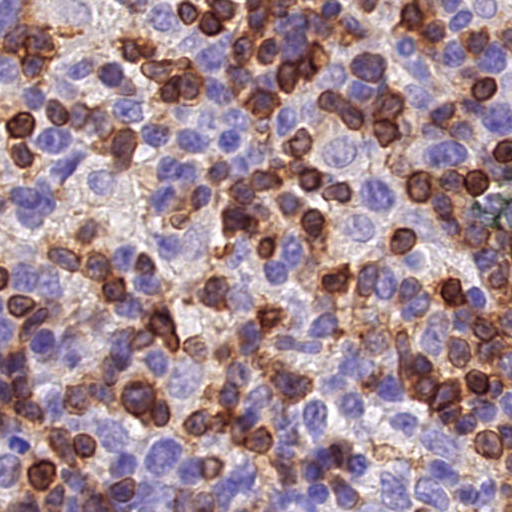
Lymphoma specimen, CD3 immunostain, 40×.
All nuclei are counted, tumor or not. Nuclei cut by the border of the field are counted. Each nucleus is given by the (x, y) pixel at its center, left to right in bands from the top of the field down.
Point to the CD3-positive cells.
(16, 38), (39, 38), (145, 48), (186, 12), (209, 24), (223, 8), (242, 50), (252, 4), (256, 19), (267, 51)
(280, 6), (321, 28), (330, 8), (353, 26), (411, 16), (435, 31), (477, 41), (507, 37), (20, 124), (33, 65)
(56, 112), (79, 115), (102, 122), (111, 74), (126, 87), (157, 70), (170, 89), (189, 84), (239, 74), (261, 100)
(287, 76), (306, 68), (339, 108), (367, 66), (390, 105), (442, 113), (484, 88), (21, 154), (123, 147), (219, 171)
(263, 180), (276, 163), (296, 165), (299, 142), (309, 178), (336, 191), (384, 131), (419, 185), (451, 180), (476, 181)
(503, 150), (87, 231), (178, 221), (200, 196), (235, 218), (240, 194), (266, 247), (287, 202), (313, 222), (401, 241)
(441, 204), (449, 225), (476, 233), (3, 277), (19, 304), (64, 258), (97, 266), (114, 289), (144, 265), (216, 290)
(268, 318), (333, 281), (408, 289), (452, 290), (496, 279), (504, 266), (13, 362), (32, 323), (109, 372), (121, 348)
(158, 330), (194, 347), (236, 374), (248, 339), (284, 343), (373, 342), (402, 343), (422, 365), (458, 352), (477, 380)
(484, 329), (488, 349), (4, 392), (21, 387), (28, 409), (58, 439), (75, 396), (83, 444), (102, 394), (138, 397)
(160, 412), (197, 423), (221, 420), (227, 396), (258, 440), (291, 384), (425, 386), (444, 395), (449, 414), (465, 424)
(489, 443), (505, 430), (25, 504), (41, 473), (55, 496), (94, 504), (122, 489), (203, 502), (211, 466), (313, 472)
(336, 454), (344, 493), (506, 489), (508, 463)
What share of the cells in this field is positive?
55% (124 positive).